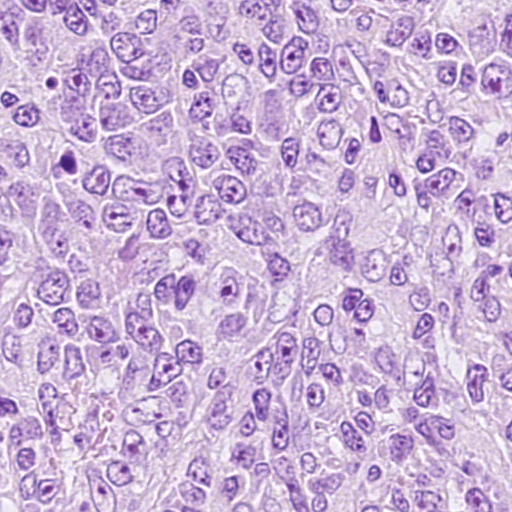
Tissue section, hematoxylin and eosin, high power.
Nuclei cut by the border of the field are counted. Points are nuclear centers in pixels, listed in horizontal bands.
Nuclei:
(11, 30); (34, 4); (57, 5); (75, 19); (89, 6); (97, 61); (108, 1); (109, 22); (126, 46); (146, 21)
(165, 8); (190, 24); (194, 44); (242, 51); (258, 7); (266, 60); (274, 28); (292, 55); (306, 18); (320, 43)
(340, 5); (359, 53); (363, 22); (399, 30); (420, 43); (445, 42); (481, 40); (506, 35); (8, 99); (26, 114)
(51, 82); (77, 80); (85, 127); (108, 85); (115, 115); (135, 72); (143, 98); (160, 124); (189, 78); (200, 106)
(210, 67); (234, 91); (242, 125); (300, 85); (321, 68); (327, 98); (343, 66); (379, 91); (396, 124); (397, 94)
(434, 111); (448, 73); (468, 76); (496, 80); (16, 152); (68, 162); (97, 179); (125, 146); (137, 190); (177, 184)
(203, 152); (229, 189); (241, 160); (289, 150); (329, 133); (346, 179); (352, 150); (370, 186); (374, 130); (396, 184)
(425, 163); (438, 144); (440, 181); (459, 129); (484, 169); (501, 138); (4, 245); (5, 208); (23, 197); (52, 229)
(82, 214); (116, 217); (129, 248); (158, 223); (195, 250); (207, 209); (246, 228); (273, 221); (306, 216); (340, 226)
(422, 196); (451, 240); (466, 203); (484, 233); (502, 206); (22, 315); (53, 287); (76, 264); (88, 292); (144, 303)
(164, 287); (184, 290); (226, 290); (278, 265); (323, 314); (342, 256); (352, 297); (364, 310); (375, 265); (398, 275)
(419, 299); (440, 263); (443, 311); (479, 288); (491, 309); (495, 269); (10, 346); (47, 353); (65, 320); (72, 362)
(101, 330); (142, 332); (163, 371); (188, 351); (216, 377); (232, 324); (261, 365); (283, 358); (309, 353); (330, 372)
(337, 339); (384, 358); (423, 325); (476, 381); (507, 342); (507, 379); (6, 406); (25, 430); (46, 394); (52, 426)
(87, 427); (131, 443); (146, 409); (163, 427); (177, 393); (220, 407); (247, 423); (261, 402); (280, 427); (314, 394)
(351, 436); (364, 397); (364, 422); (381, 397); (400, 443); (424, 391); (424, 430); (442, 425); (508, 430); (25, 458)
(27, 485); (47, 489); (100, 491); (118, 473); (191, 492); (199, 470); (229, 487); (241, 506); (242, 455); (260, 472)
(284, 468); (296, 496); (307, 461); (319, 503); (327, 483); (370, 508); (373, 472); (399, 500); (426, 499); (477, 500)
The field holds 180 nuclei.